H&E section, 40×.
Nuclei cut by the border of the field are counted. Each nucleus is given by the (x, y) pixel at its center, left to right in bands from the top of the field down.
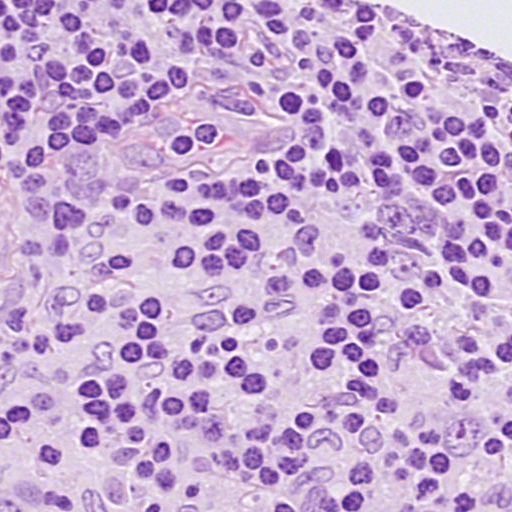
The field holds 269 nuclei.
Nuclei:
(1, 7); (7, 52); (10, 23); (21, 2); (28, 17); (28, 35); (37, 51); (43, 5); (69, 21); (82, 41)
(95, 56); (116, 2); (120, 48); (139, 51); (156, 4); (179, 6); (185, 42); (202, 2); (203, 35); (225, 36)
(230, 9); (257, 58); (267, 8); (268, 44); (276, 26); (300, 38); (303, 62); (306, 12); (323, 53); (331, 2)
(344, 47); (363, 31); (364, 12); (397, 57); (402, 31); (463, 45); (483, 53); (4, 85); (14, 121); (17, 103)
(26, 87); (40, 76); (50, 100); (55, 70); (58, 120); (65, 89); (80, 73); (84, 92); (86, 114); (102, 81)
(108, 125); (123, 68); (127, 88); (138, 106); (157, 89); (176, 76); (217, 72); (233, 103); (256, 87); (289, 101)
(310, 114); (311, 98); (323, 77); (336, 107); (340, 90); (356, 102); (357, 72); (376, 105); (399, 125); (404, 73)
(406, 108); (412, 88); (453, 125); (460, 67); (476, 127); (489, 110); (504, 67); (11, 138); (15, 168); (32, 182)
(34, 155); (57, 140); (75, 189); (80, 165); (83, 134); (96, 187); (141, 154); (176, 184); (181, 144); (204, 190)
(205, 132); (218, 189); (249, 187); (261, 165); (275, 138); (282, 169); (294, 153); (297, 181); (313, 136); (316, 177)
(331, 184); (333, 159); (348, 178); (365, 136); (380, 158); (380, 177); (393, 187); (407, 153); (422, 144); (423, 174)
(438, 133); (449, 156); (465, 187); (466, 147); (486, 182); (489, 153); (508, 159); (30, 247); (37, 207); (59, 244)
(66, 215); (91, 251); (95, 229); (119, 201); (142, 213); (172, 210); (200, 215); (214, 240); (247, 239); (253, 208)
(276, 202); (293, 215); (305, 240); (371, 230); (395, 217); (412, 243); (443, 193); (452, 252); (455, 229); (476, 247)
(481, 208); (491, 229); (502, 215); (508, 239); (15, 318); (34, 273); (64, 295); (96, 302); (100, 269); (119, 261)
(120, 298); (127, 317); (149, 307); (182, 256); (208, 319); (211, 264); (213, 294); (234, 257); (242, 314); (277, 283)
(278, 307); (287, 256); (312, 277); (328, 312); (336, 259); (342, 279); (349, 298); (358, 317); (368, 280); (377, 256)
(403, 266); (409, 297); (431, 278); (457, 274); (477, 309); (480, 284); (495, 260); (7, 375); (19, 345); (40, 343)
(67, 330); (102, 353); (130, 351); (145, 330); (149, 369); (155, 349); (181, 368); (197, 343); (206, 368); (211, 349)
(228, 343); (235, 366); (252, 382); (270, 343); (290, 342); (321, 357); (334, 334); (351, 351); (366, 335); (367, 367)
(383, 323); (396, 354); (417, 334); (428, 357); (466, 343); (468, 370); (484, 364); (504, 351); (3, 427); (17, 413)
(41, 400); (88, 436); (89, 388); (97, 408); (115, 385); (124, 411); (135, 433); (150, 401); (171, 405); (189, 421)
(198, 400); (211, 428); (258, 432); (291, 438); (303, 419); (323, 438); (344, 398); (352, 421); (361, 387); (370, 438)
(386, 404); (399, 436); (417, 420); (428, 436); (458, 389); (461, 435); (492, 445); (507, 429); (508, 393); (8, 506)
(49, 453); (56, 499); (92, 501); (114, 490); (123, 454); (144, 468); (152, 507); (160, 451); (165, 478); (187, 508)
(191, 490); (200, 463); (229, 460); (252, 457); (267, 475); (282, 508); (288, 464); (311, 498); (321, 473); (328, 504)
(351, 500); (360, 472); (390, 457); (400, 472); (416, 458); (425, 486); (438, 462); (463, 502); (497, 494)